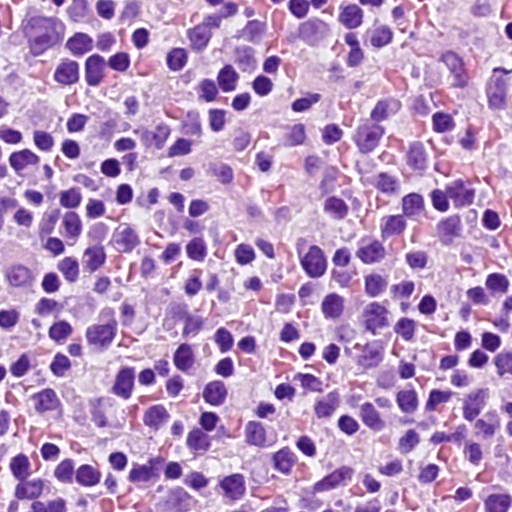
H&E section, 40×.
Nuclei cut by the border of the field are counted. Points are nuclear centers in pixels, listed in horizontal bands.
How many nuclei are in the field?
The field holds 302 nuclei.
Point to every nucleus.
(5, 15), (16, 1), (41, 33), (57, 1), (78, 9), (78, 42), (104, 7), (104, 41), (119, 62), (123, 38)
(129, 11), (138, 37), (176, 58), (179, 19), (193, 18), (199, 37), (212, 1), (212, 19), (229, 9), (245, 59)
(248, 11), (253, 31), (261, 6), (276, 1), (277, 21), (298, 7), (311, 31), (318, 3), (328, 10), (338, 48)
(350, 16), (350, 38), (355, 56), (371, 1), (381, 35), (397, 11), (420, 15), (480, 8), (505, 9), (508, 30)
(3, 107), (42, 73), (67, 71), (71, 99), (76, 122), (93, 68), (130, 104), (144, 64), (172, 110), (191, 123)
(207, 89), (216, 119), (222, 99), (227, 78), (240, 100), (261, 85), (271, 64), (289, 68), (300, 104), (314, 96)
(347, 112), (385, 108), (395, 80), (419, 126), (420, 106), (442, 122), (443, 98), (456, 66), (473, 64), (498, 88)
(2, 170), (10, 135), (22, 158), (42, 138), (47, 170), (60, 164), (69, 148), (85, 181), (108, 130), (110, 167)
(124, 143), (129, 159), (145, 139), (160, 134), (178, 147), (186, 173), (222, 172), (242, 139), (244, 178), (260, 135)
(263, 160), (294, 135), (312, 164), (327, 180), (331, 133), (343, 153), (344, 179), (365, 164), (369, 136), (385, 182)
(387, 158), (395, 143), (416, 157), (434, 147), (444, 167), (468, 172), (469, 142), (471, 129), (491, 180), (492, 136)
(0, 219), (7, 203), (22, 216), (34, 195), (49, 221), (54, 244), (71, 197), (72, 223), (95, 208), (96, 233)
(116, 215), (124, 193), (124, 237), (153, 194), (169, 253), (177, 201), (191, 225), (196, 248), (197, 208), (224, 243)
(244, 252), (252, 210), (265, 247), (273, 192), (282, 213), (336, 207), (342, 255), (368, 220), (370, 253), (379, 201)
(393, 224), (396, 244), (412, 204), (421, 230), (439, 199), (449, 227), (460, 193), (490, 219), (506, 237), (8, 317)
(17, 273), (45, 306), (50, 283), (69, 268), (93, 257), (102, 283), (115, 262), (126, 313), (131, 271), (148, 265)
(175, 269), (176, 311), (193, 284), (212, 283), (213, 311), (248, 308), (252, 283), (265, 295), (283, 302), (286, 256)
(291, 282), (303, 313), (306, 288), (314, 262), (332, 305), (341, 277), (374, 284), (374, 317), (403, 289), (416, 258)
(426, 304), (465, 311), (476, 293), (482, 314), (497, 282), (508, 303), (1, 371), (20, 366), (59, 364), (60, 329)
(75, 348), (98, 333), (123, 381), (126, 339), (145, 376), (160, 367), (183, 355), (191, 323), (223, 339), (224, 366)
(234, 323), (245, 361), (247, 344), (281, 367), (286, 354), (288, 332), (306, 349), (310, 382), (316, 365), (330, 352)
(345, 332), (370, 353), (386, 378), (396, 348), (404, 328), (406, 369), (421, 379), (434, 328), (440, 348), (447, 361)
(459, 379), (461, 339), (477, 358), (489, 340), (503, 321), (504, 361), (3, 421), (11, 398), (19, 425), (34, 435)
(44, 399), (53, 432), (75, 446), (97, 413), (133, 417), (151, 395), (156, 416), (165, 447), (174, 385), (177, 427)
(182, 405), (195, 397), (198, 440), (208, 420), (214, 392), (234, 426), (254, 433), (264, 408), (285, 391), (301, 422)
(306, 445), (327, 404), (348, 424), (354, 399), (357, 384), (371, 416), (382, 402), (406, 399), (408, 441), (436, 399)
(449, 435), (475, 402), (483, 426), (509, 407), (509, 428), (11, 505), (19, 466), (29, 488), (35, 461), (37, 507)
(49, 451), (56, 505), (65, 470), (86, 474), (106, 504), (111, 483), (116, 461), (123, 498), (145, 470), (145, 501)
(173, 469), (179, 498), (195, 479), (232, 485), (262, 492), (285, 459), (303, 472), (310, 500), (333, 478), (357, 490)
(369, 506), (370, 482), (390, 468), (408, 500), (428, 472), (443, 453), (443, 486), (462, 493), (470, 506), (474, 454)
(485, 473), (496, 502)